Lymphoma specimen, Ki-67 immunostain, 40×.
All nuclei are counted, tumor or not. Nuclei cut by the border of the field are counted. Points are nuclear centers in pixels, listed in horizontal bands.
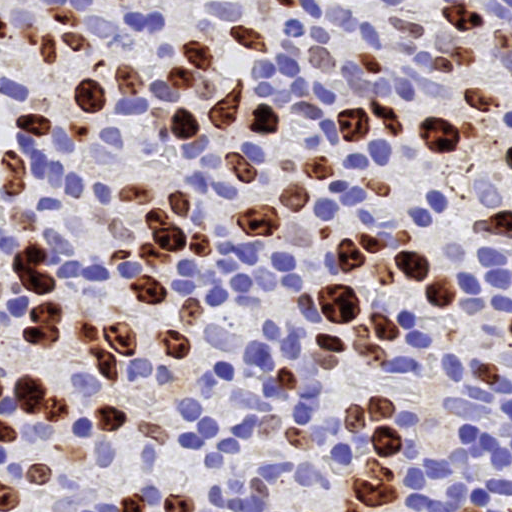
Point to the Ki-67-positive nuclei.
(2, 27); (29, 35); (48, 48); (64, 15); (75, 39); (196, 54); (248, 37); (286, 2); (319, 58); (369, 61)
(405, 26); (462, 16); (462, 55); (501, 38); (34, 124); (89, 95); (127, 79); (163, 90); (180, 77); (183, 123)
(205, 89); (226, 108); (263, 118); (306, 109); (353, 123); (386, 116); (443, 65); (480, 100); (12, 164); (13, 185)
(79, 129); (239, 166); (287, 165); (317, 167); (378, 186); (439, 135); (467, 129); (508, 156); (22, 218); (34, 254)
(119, 230); (119, 254); (135, 193); (153, 254); (157, 219); (169, 239); (178, 202); (200, 243); (258, 220); (294, 196)
(348, 255); (369, 242); (402, 236); (500, 221); (33, 277); (46, 312); (148, 289); (190, 311); (308, 308); (338, 302)
(382, 273); (412, 264); (441, 291); (40, 333); (86, 330); (104, 361); (120, 337); (173, 343); (284, 377); (323, 357)
(329, 342); (360, 330); (370, 351); (383, 326); (487, 371); (6, 432); (28, 393); (54, 407); (108, 417); (152, 430)
(269, 425); (297, 437); (353, 416); (379, 406); (384, 439); (7, 497); (38, 474); (73, 451); (132, 503); (178, 503)
(259, 487); (372, 492); (377, 469)
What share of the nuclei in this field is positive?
38% (93 positive).